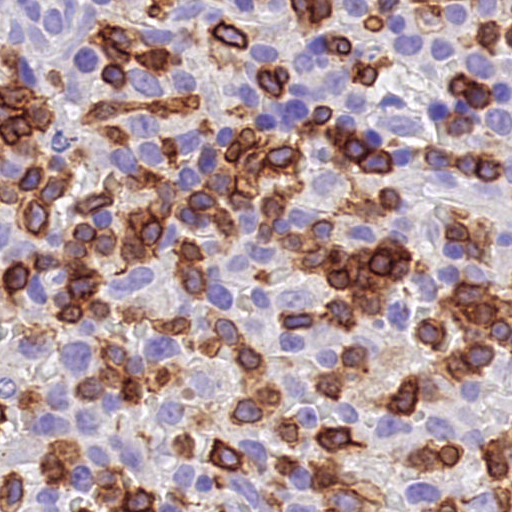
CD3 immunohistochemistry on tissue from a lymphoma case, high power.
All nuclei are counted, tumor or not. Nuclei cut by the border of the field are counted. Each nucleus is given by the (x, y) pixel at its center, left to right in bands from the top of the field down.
Positive:
(118, 36) (152, 58) (229, 34) (299, 5) (319, 8) (340, 44) (373, 23) (386, 4) (488, 33) (17, 97)
(24, 123) (113, 75) (269, 83) (281, 74) (321, 114) (368, 75) (458, 85) (460, 125) (478, 94) (30, 180)
(52, 190) (56, 163) (111, 184) (219, 183) (233, 151) (245, 187) (246, 138) (255, 162) (280, 155) (354, 149)
(376, 161) (437, 157) (465, 164) (486, 169) (8, 195) (35, 216) (74, 249) (85, 231) (91, 203) (103, 244)
(151, 230) (165, 196) (190, 251) (200, 201) (239, 202) (264, 233) (270, 207) (291, 242) (322, 227) (389, 198)
(455, 231) (472, 251) (16, 276) (45, 262) (71, 314) (82, 284) (98, 308) (133, 313) (193, 280) (296, 319)
(314, 257) (338, 278) (339, 310) (373, 305) (380, 263) (467, 294) (481, 314) (111, 377) (115, 354) (175, 325)
(210, 347) (226, 331) (249, 358) (352, 356) (427, 333) (479, 356) (500, 329) (89, 388) (131, 390) (184, 445)
(246, 411) (288, 432) (328, 389) (333, 438) (405, 397) (14, 491) (52, 468) (64, 450) (105, 479) (137, 500)
(224, 456) (285, 464) (447, 455) (495, 458)
CD3-positive cells: 94 (47% of all counted)